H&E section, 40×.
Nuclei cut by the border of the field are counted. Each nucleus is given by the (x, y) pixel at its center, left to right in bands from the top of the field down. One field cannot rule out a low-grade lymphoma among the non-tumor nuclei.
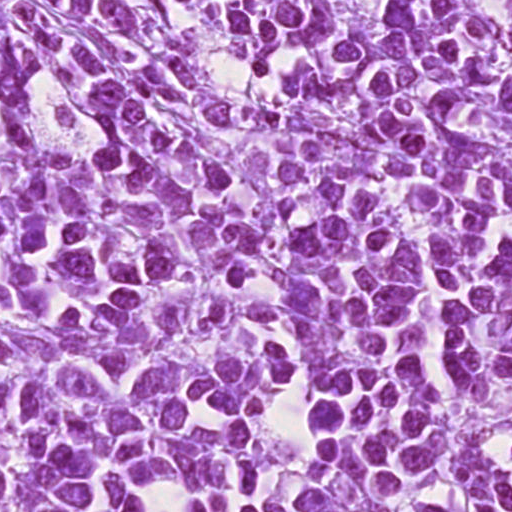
Tumor nuclei:
(24, 11) (46, 39) (54, 2) (80, 6) (86, 60) (119, 16) (238, 22) (249, 5) (267, 30) (288, 14)
(312, 30) (393, 45) (406, 25) (441, 7) (448, 50) (449, 22) (476, 27) (9, 99) (15, 66) (64, 116)
(106, 94) (132, 111) (181, 72) (217, 113) (259, 68) (291, 84) (297, 125) (380, 84) (389, 123) (403, 106)
(405, 75) (437, 69) (442, 101) (474, 73) (474, 116) (505, 95) (18, 136) (34, 162) (59, 161) (107, 158)
(134, 181) (141, 164) (159, 140) (185, 152) (215, 178) (290, 172) (311, 150) (330, 191) (398, 168) (412, 143)
(453, 181) (462, 148) (498, 170) (2, 229) (32, 194) (32, 240) (72, 202) (73, 233) (173, 196) (205, 227)
(242, 236) (285, 208) (304, 240) (334, 228) (364, 203) (377, 239) (422, 197) (441, 250) (471, 243) (479, 207)
(505, 246) (507, 194) (4, 297) (20, 273) (33, 300) (69, 318) (74, 263) (112, 314) (123, 273) (124, 298)
(159, 267) (168, 319) (216, 312) (235, 276) (260, 312) (303, 298) (332, 279) (335, 310) (357, 311) (383, 288)
(388, 314) (404, 265) (446, 279) (455, 312) (481, 297) (494, 266) (4, 352) (73, 344) (76, 382) (113, 362)
(132, 334) (149, 383) (228, 370) (274, 349) (281, 370) (305, 332) (323, 381) (330, 334) (367, 377) (371, 343)
(409, 366) (411, 338) (453, 336) (455, 369) (470, 357) (499, 323) (501, 365) (3, 394) (37, 444) (78, 428)
(102, 445) (122, 421) (173, 414) (182, 446) (200, 387) (205, 435) (223, 402) (238, 433) (253, 406) (325, 415)
(361, 411) (388, 395) (390, 438) (414, 422) (430, 394) (438, 441) (479, 388) (1, 484) (29, 496) (47, 476)
(74, 494) (82, 467) (113, 487) (128, 451) (132, 503) (140, 473) (160, 465) (187, 471) (196, 506) (211, 470)
(217, 502) (247, 476) (248, 508) (271, 506) (311, 500) (316, 470) (327, 449) (352, 466) (370, 506) (374, 449)
(386, 482) (416, 458) (427, 507) (428, 479) (480, 489) (484, 507) (501, 474) (504, 494)
Non-tumor nuclei:
(101, 39) (161, 11) (209, 11) (234, 3) (356, 51) (64, 75) (107, 126) (142, 89) (151, 74) (168, 93)
(246, 112) (271, 118) (329, 88) (372, 133) (428, 168) (143, 215) (249, 378) (28, 401) (51, 417) (462, 474)
Diffuse large B-cell lymphoma.
168 of 188 nuclei (89%) belong to lymphoma cells.
The typical tumor nucleus covers about 2.1 times the area of a non-tumor nucleus.